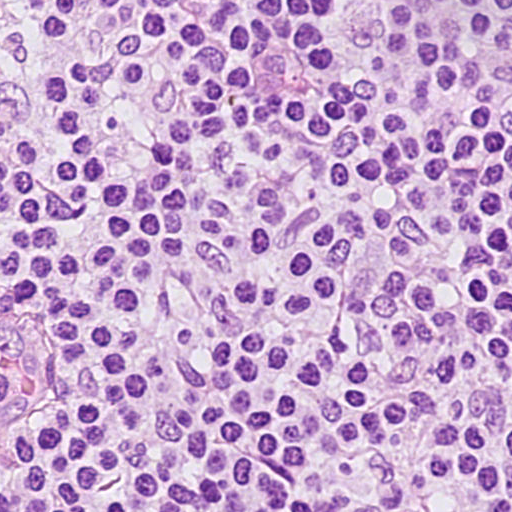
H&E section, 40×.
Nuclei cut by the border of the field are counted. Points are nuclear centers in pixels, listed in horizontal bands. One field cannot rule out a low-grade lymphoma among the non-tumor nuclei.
None of the 271 nuclei belongs to large-cell lymphoma.
Tumor nuclei:
None.
Non-tumor nuclei:
(14, 36) (19, 53) (37, 3) (53, 26) (64, 4) (107, 2) (124, 12) (128, 44) (152, 24) (163, 2)
(174, 49) (191, 34) (193, 6) (211, 57) (222, 14) (238, 37) (256, 48) (259, 30) (268, 6) (281, 28)
(296, 6) (305, 35) (319, 6) (319, 58) (376, 28) (376, 63) (395, 41) (400, 14) (418, 4) (421, 29)
(427, 52) (448, 28) (449, 50) (470, 2) (479, 22) (503, 3) (504, 34) (14, 100) (55, 89) (67, 122)
(78, 72) (89, 96) (99, 71) (110, 122) (132, 72) (164, 97) (191, 75) (202, 106) (211, 126) (212, 89)
(237, 77) (239, 115) (252, 94) (260, 113) (273, 102) (274, 64) (294, 110) (318, 125) (333, 109) (340, 92)
(357, 112) (364, 89) (389, 96) (392, 123) (421, 88) (445, 77) (470, 73) (479, 116) (483, 93) (502, 73)
(507, 122) (2, 170) (22, 181) (25, 152) (66, 170) (81, 145) (92, 169) (159, 180) (161, 153) (179, 131)
(183, 161) (193, 191) (220, 157) (236, 178) (251, 140) (271, 151) (338, 174) (344, 143) (367, 134) (368, 169)
(390, 155) (398, 173) (409, 146) (433, 140) (434, 167) (462, 180) (464, 146) (491, 174) (492, 141) (508, 156)
(3, 201) (20, 238) (28, 210) (43, 237) (60, 207) (77, 193) (102, 254) (113, 194) (117, 225) (138, 246)
(142, 196) (148, 223) (171, 245) (172, 222) (173, 199) (209, 226) (217, 208) (228, 241) (259, 240) (267, 197)
(274, 214) (293, 228) (311, 194) (322, 235) (337, 252) (350, 223) (353, 197) (381, 218) (398, 245) (411, 230)
(416, 197) (439, 224) (459, 204) (469, 223) (489, 203) (496, 239) (509, 193) (5, 303) (9, 263) (23, 290)
(40, 266) (51, 291) (55, 306) (67, 265) (78, 309) (102, 287) (116, 266) (125, 299) (141, 270) (162, 304)
(184, 277) (213, 256) (225, 316) (244, 291) (267, 296) (296, 304) (299, 263) (323, 286) (353, 302) (363, 282)
(383, 305) (393, 283) (421, 297) (442, 318) (475, 257) (476, 289) (496, 276) (503, 301) (10, 341) (64, 330)
(72, 351) (86, 381) (100, 336) (112, 363) (127, 339) (153, 366) (183, 336) (189, 373) (209, 332) (220, 353)
(221, 379) (245, 369) (251, 342) (276, 357) (287, 338) (308, 374) (324, 359) (335, 341) (356, 373) (366, 337)
(401, 333) (403, 370) (422, 332) (444, 369) (467, 359) (479, 320) (497, 347) (503, 368) (507, 328) (2, 386)
(14, 407) (26, 385) (48, 437) (61, 419) (87, 413) (93, 434) (113, 393) (130, 418) (134, 385) (166, 427)
(182, 418) (196, 443) (211, 414) (230, 431) (240, 401) (258, 419) (266, 444) (285, 405) (291, 433) (309, 424)
(329, 444) (330, 410) (347, 431) (353, 397) (372, 427) (393, 413) (394, 439) (413, 413) (421, 401) (445, 433)
(455, 409) (472, 438) (477, 403) (495, 418) (509, 442) (3, 503) (23, 449) (34, 478) (35, 506) (59, 463)
(67, 492) (75, 448) (77, 509) (85, 476) (107, 459) (115, 507) (133, 452) (145, 484) (161, 472) (167, 456)
(168, 507) (183, 494) (208, 490) (215, 461) (232, 501) (241, 470) (272, 491) (277, 468) (292, 455) (299, 507)
(313, 482) (330, 504) (344, 469) (368, 508) (378, 465) (389, 495) (417, 481) (438, 466) (466, 463) (487, 477)
(500, 505)